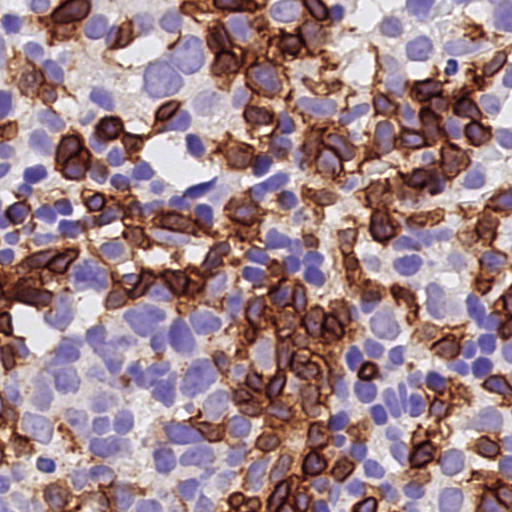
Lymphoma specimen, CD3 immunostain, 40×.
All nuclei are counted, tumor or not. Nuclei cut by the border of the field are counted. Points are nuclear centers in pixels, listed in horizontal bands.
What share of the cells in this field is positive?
39% (96 positive).
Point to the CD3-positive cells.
(71, 10) (124, 33) (219, 33) (228, 4) (290, 43) (313, 35) (316, 7) (31, 82) (49, 95) (109, 126)
(166, 110) (224, 64) (257, 115) (265, 76) (384, 105) (426, 87) (429, 124) (438, 104) (467, 109) (494, 64)
(9, 130) (66, 147) (77, 164) (131, 142) (240, 155) (278, 147) (328, 162) (340, 145) (384, 136) (410, 138)
(415, 177) (434, 181) (453, 160) (477, 133) (19, 211) (95, 200) (106, 216) (137, 237) (178, 221) (215, 255)
(243, 211) (288, 200) (309, 240) (323, 197) (381, 225) (487, 226) (502, 200) (34, 296) (40, 257) (62, 260)
(114, 299) (141, 283) (175, 281) (194, 279) (255, 310) (280, 293) (299, 298) (340, 310) (507, 302) (5, 323)
(6, 357) (221, 361) (254, 382) (285, 351) (303, 354) (305, 370) (314, 320) (333, 325) (367, 371) (446, 346)
(507, 328) (239, 394) (251, 408) (268, 442) (274, 384) (280, 410) (309, 400) (316, 435) (438, 409) (487, 446)
(499, 385) (1, 455) (55, 497) (123, 495) (235, 500) (253, 502) (278, 497) (280, 466) (287, 508) (301, 501)
(313, 463) (342, 468) (366, 505) (422, 455) (489, 502) (505, 495)